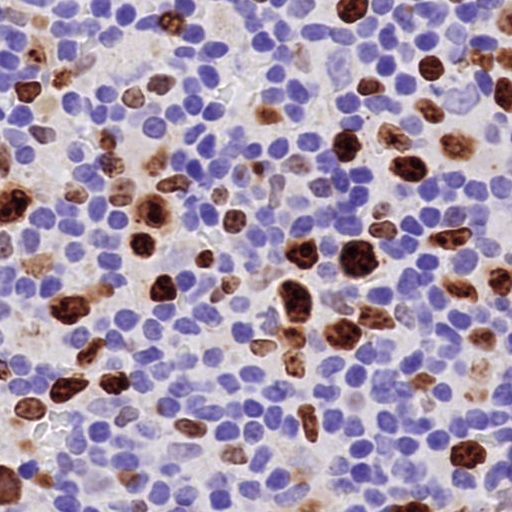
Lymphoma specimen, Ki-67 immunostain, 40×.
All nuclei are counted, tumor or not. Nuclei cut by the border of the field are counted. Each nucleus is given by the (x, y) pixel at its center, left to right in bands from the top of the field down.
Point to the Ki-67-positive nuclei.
(16, 16); (36, 54); (84, 63); (169, 21); (350, 9); (481, 58); (504, 56); (505, 20); (26, 91); (62, 77)
(132, 96); (160, 83); (266, 115); (369, 85); (429, 67); (430, 110); (503, 94); (4, 159); (42, 133); (106, 140)
(110, 165); (157, 162); (173, 183); (240, 176); (261, 166); (275, 189); (295, 164); (319, 187); (344, 145); (392, 137)
(407, 167); (456, 144); (5, 245); (12, 203); (74, 192); (121, 192); (141, 245); (151, 210); (220, 194); (234, 221)
(303, 254); (380, 211); (382, 229); (451, 237); (38, 263); (69, 308); (163, 289); (203, 258); (231, 283); (294, 300)
(334, 302); (357, 257); (374, 317); (404, 315); (460, 289); (499, 280); (3, 370); (88, 352); (114, 382); (262, 347)
(270, 322); (292, 336); (293, 362); (343, 334); (422, 381); (482, 338); (29, 407); (67, 387); (125, 416); (190, 427)
(307, 421); (8, 485); (43, 479); (123, 475); (137, 482); (139, 505); (234, 455); (411, 507); (467, 454)
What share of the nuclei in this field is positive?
24% (79 positive).